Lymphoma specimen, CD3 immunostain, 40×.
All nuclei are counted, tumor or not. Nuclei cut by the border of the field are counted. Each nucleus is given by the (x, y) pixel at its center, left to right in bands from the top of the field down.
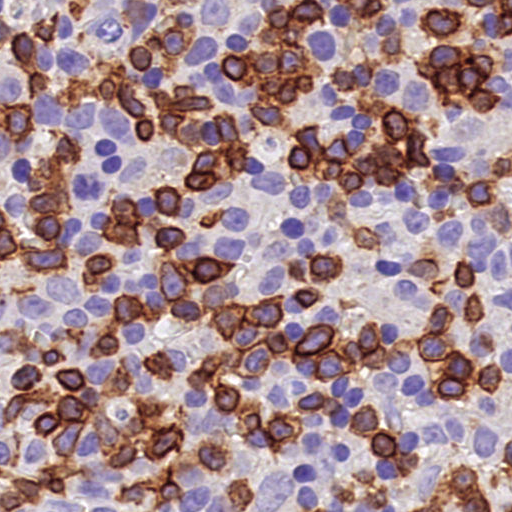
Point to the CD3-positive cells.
(3, 29); (23, 49); (44, 33); (137, 16); (139, 58); (173, 42); (184, 19); (266, 63); (268, 36); (278, 18)
(288, 58); (290, 36); (307, 10); (370, 7); (439, 22); (443, 55); (478, 2); (506, 21); (16, 121); (35, 83)
(107, 88); (129, 98); (160, 99); (168, 121); (181, 91); (192, 102); (234, 67); (266, 114); (287, 91); (304, 82)
(343, 79); (396, 124); (448, 78); (470, 78); (482, 101); (483, 64); (33, 184); (63, 148); (143, 129); (188, 132)
(199, 180); (204, 162); (209, 132); (227, 130); (235, 158); (299, 158); (308, 137); (333, 169); (337, 149); (351, 181)
(365, 163); (386, 175); (389, 154); (416, 149); (501, 166); (1, 218); (5, 241); (43, 203); (47, 227); (122, 234)
(125, 211); (166, 200); (169, 236); (335, 209); (365, 237); (479, 192); (47, 259); (97, 263); (127, 308); (172, 282)
(186, 309); (205, 269); (214, 296); (229, 318); (264, 314); (307, 297); (321, 264); (424, 269); (463, 274); (472, 308)
(26, 376); (50, 356); (70, 378); (108, 344); (122, 383); (158, 365); (199, 379); (210, 363); (277, 342); (314, 339)
(329, 367); (352, 351); (367, 337); (374, 358); (434, 346); (437, 320); (458, 367); (490, 377); (13, 407); (45, 423)
(67, 438); (69, 408); (89, 396); (106, 429); (136, 424); (165, 442); (226, 399); (251, 421); (257, 438); (279, 430)
(311, 400); (365, 420); (383, 444); (449, 387); (9, 500); (26, 486); (56, 484); (123, 456); (133, 493); (169, 490)
(211, 458); (241, 496); (364, 476); (462, 479); (475, 505); (508, 453)
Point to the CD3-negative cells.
(44, 59); (64, 26); (71, 60); (107, 30); (200, 50); (213, 12); (235, 42); (250, 22); (267, 3); (321, 45)
(325, 2); (338, 15); (384, 24); (391, 45); (407, 16); (478, 44); (490, 24); (507, 60); (11, 89); (47, 110)
(81, 116); (113, 121); (152, 77); (196, 80); (212, 71); (222, 90); (244, 96); (244, 124); (328, 94); (342, 112)
(360, 75); (360, 121); (385, 81); (414, 95); (452, 112); (497, 84); (3, 146); (20, 169); (23, 145); (80, 186)
(96, 188); (104, 146); (111, 164); (131, 169); (253, 165); (268, 182); (354, 137); (404, 191); (443, 172); (447, 153)
(455, 185); (478, 168); (14, 204); (68, 230); (88, 243); (98, 219); (132, 255); (146, 206); (186, 208); (188, 249)
(216, 192); (228, 248); (235, 218); (277, 250); (292, 227); (300, 196); (304, 247); (321, 192); (328, 235); (360, 198)
(386, 231); (415, 220); (437, 199); (449, 231); (477, 225); (481, 245); (500, 219); (34, 306); (62, 289); (75, 318)
(98, 306); (111, 282); (148, 281); (153, 298); (232, 289); (271, 280); (292, 305); (326, 313); (388, 266); (404, 289)
(454, 301); (477, 265); (497, 265); (503, 298); (6, 341); (45, 327); (56, 334); (100, 370); (131, 363); (133, 333)
(142, 383); (176, 359); (245, 336); (251, 382); (256, 360); (293, 330); (305, 367); (385, 381); (388, 333); (398, 361)
(481, 341); (506, 360); (32, 410); (88, 443); (121, 414); (193, 422); (195, 397); (211, 420); (278, 397); (297, 387)
(310, 442); (312, 419); (329, 404); (339, 386); (339, 416); (353, 397); (393, 418); (408, 442); (412, 384); (424, 396)
(434, 433); (455, 429); (484, 440); (486, 404); (3, 453); (34, 451); (91, 488); (103, 509); (164, 507); (189, 474)
(194, 499); (216, 504); (273, 490); (304, 473); (306, 497); (335, 505); (342, 452); (384, 469); (427, 481)
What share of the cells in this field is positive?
46%: 126 of 275.